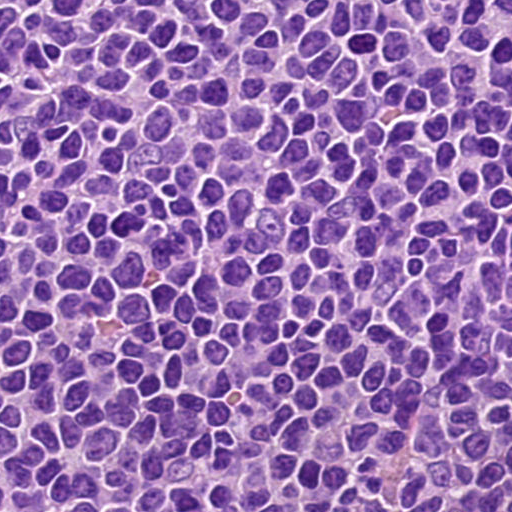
Tissue section, hematoxylin and eosin, high power.
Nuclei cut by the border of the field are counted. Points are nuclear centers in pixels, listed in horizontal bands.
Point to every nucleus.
(3, 62); (6, 18); (13, 40); (32, 2); (32, 21); (34, 55); (51, 50); (59, 29); (66, 6); (82, 54)
(102, 20); (113, 47); (117, 1); (124, 11); (136, 53); (142, 20); (150, 2); (163, 33); (181, 52); (183, 4)
(201, 32); (214, 32); (218, 50); (225, 8); (252, 22); (254, 57); (266, 39); (281, 5); (292, 27); (311, 43)
(316, 7); (323, 61); (340, 19); (361, 15); (362, 43); (381, 23); (387, 0); (394, 45); (414, 9); (435, 4)
(439, 38); (450, 14); (473, 11); (473, 39); (502, 50); (504, 4); (3, 94); (24, 126); (30, 83); (46, 113)
(72, 104); (85, 73); (102, 109); (113, 79); (123, 114); (153, 69); (158, 123); (159, 89); (175, 72); (183, 113)
(187, 93); (195, 71); (213, 123); (215, 92); (232, 66); (246, 117); (252, 86); (279, 91); (290, 105); (294, 69)
(303, 124); (314, 98); (324, 120); (342, 75); (350, 113); (359, 89); (379, 80); (389, 115); (394, 93); (405, 68)
(415, 99); (430, 77); (436, 126); (439, 94); (458, 119); (461, 74); (464, 95); (482, 117); (497, 97); (499, 116)
(501, 77); (2, 182); (4, 131); (4, 156); (20, 180); (30, 147); (43, 169); (55, 132); (70, 174); (71, 145)
(89, 131); (98, 184); (108, 133); (111, 159); (127, 139); (136, 191); (145, 156); (157, 173); (169, 189); (173, 149)
(185, 175); (202, 154); (211, 189); (230, 172); (236, 148); (274, 136); (278, 187); (295, 150); (307, 169); (321, 138)
(321, 190); (337, 152); (343, 170); (359, 145); (367, 176); (373, 133); (395, 165); (401, 132); (407, 151); (416, 180)
(444, 154); (467, 181); (469, 145); (488, 146); (492, 175); (509, 162); (1, 247); (2, 225); (7, 198); (19, 228)
(30, 212); (48, 243); (52, 201); (77, 212); (78, 244); (97, 224); (105, 247); (126, 223); (139, 208); (157, 206)
(167, 249); (181, 205); (192, 233); (215, 225); (233, 243); (239, 205); (255, 242); (269, 223); (298, 239); (299, 215)
(329, 231); (342, 207); (365, 242); (366, 209); (381, 224); (390, 198); (406, 210); (417, 245); (430, 227); (433, 193)
(447, 245); (467, 233); (473, 209); (486, 226); (500, 197); (500, 241); (4, 268); (6, 308); (25, 260); (41, 290)
(43, 267); (68, 305); (73, 276); (95, 308); (102, 288); (128, 271); (133, 310); (151, 278); (163, 297); (182, 272)
(184, 309); (205, 286); (209, 305); (236, 270); (237, 309); (267, 287); (268, 312); (269, 263); (300, 275); (302, 305)
(319, 257); (326, 308); (337, 281); (346, 302); (359, 318); (364, 276); (384, 292); (391, 266); (402, 317); (414, 265)
(420, 300); (432, 272); (452, 286); (472, 306); (492, 279); (5, 334); (13, 381); (17, 353); (37, 320); (39, 374)
(47, 337); (61, 352); (71, 368); (85, 335); (101, 357); (108, 326); (108, 377); (130, 369); (131, 347); (144, 332)
(165, 327); (173, 371); (175, 340); (191, 356); (201, 326); (215, 351); (230, 333); (250, 331); (269, 331); (278, 354)
(283, 383); (289, 328); (301, 344); (306, 364); (314, 327); (327, 376); (338, 337); (354, 361); (373, 376); (379, 333)
(394, 375); (397, 348); (417, 362); (437, 323); (441, 340); (442, 359); (454, 371); (470, 333); (478, 367); (504, 343)
(507, 324); (5, 441); (9, 416); (44, 435); (45, 398); (69, 432); (76, 395); (90, 415); (101, 443); (120, 413)
(127, 395); (142, 430); (149, 384); (159, 403); (168, 424); (190, 401); (201, 446); (217, 412); (220, 384); (223, 437)
(234, 397); (247, 409); (259, 432); (262, 395); (280, 418); (293, 433); (305, 397); (324, 415); (360, 435); (382, 400)
(391, 441); (402, 419); (407, 394); (427, 445); (433, 395); (458, 393); (461, 416); (476, 443); (498, 414); (500, 390)
(508, 428); (1, 493); (18, 471); (26, 498); (32, 455); (47, 472); (60, 488); (83, 485); (83, 508); (116, 478)
(119, 509); (122, 493); (128, 459); (151, 463); (151, 498); (171, 448); (180, 469); (183, 499); (219, 496); (221, 458)
(229, 509); (248, 448); (254, 498); (273, 508); (283, 465); (289, 490); (308, 474); (316, 507); (333, 477); (340, 509)
(348, 496); (366, 464); (373, 506); (374, 483); (412, 489); (428, 504); (439, 472); (463, 473); (468, 500); (489, 474)
(491, 500); (509, 458)
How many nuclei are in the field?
The field holds 342 nuclei.